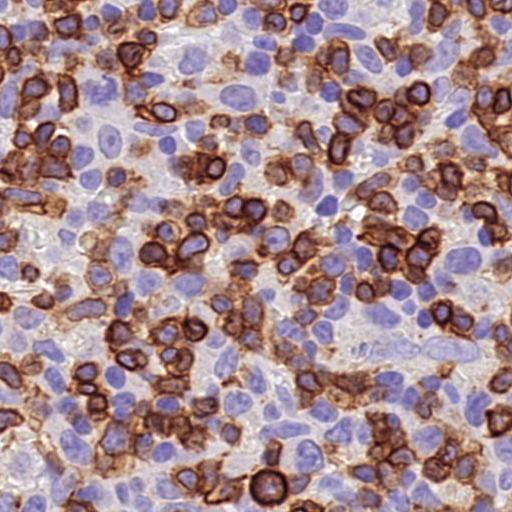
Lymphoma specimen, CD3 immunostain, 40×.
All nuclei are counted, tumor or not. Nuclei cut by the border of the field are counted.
About 48% of the roughly 300 nuclei counted are positive.